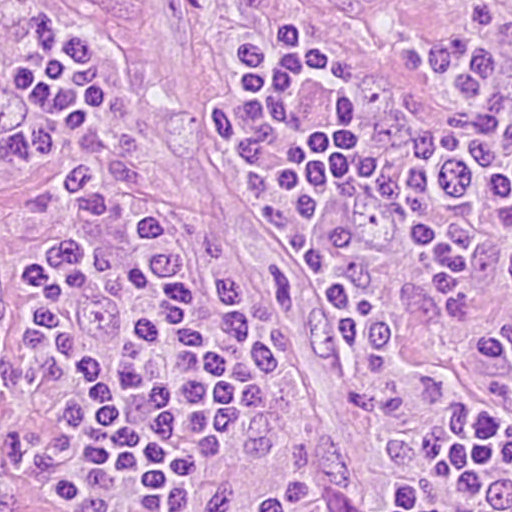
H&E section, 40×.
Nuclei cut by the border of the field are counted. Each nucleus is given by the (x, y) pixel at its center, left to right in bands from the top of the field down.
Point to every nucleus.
(44, 31), (77, 50), (121, 6), (175, 18), (193, 3), (250, 54), (288, 34), (291, 62), (315, 59), (410, 58)
(439, 58), (457, 44), (481, 14), (481, 62), (506, 32), (10, 109), (23, 77), (38, 93), (53, 69), (64, 98)
(75, 119), (83, 75), (93, 95), (118, 107), (221, 122), (252, 82), (252, 108), (275, 107), (280, 80), (341, 70)
(344, 108), (376, 93), (393, 127), (413, 104), (457, 120), (466, 85), (485, 123), (494, 102), (18, 146), (40, 139)
(78, 178), (91, 142), (122, 171), (127, 142), (182, 134), (249, 149), (255, 182), (263, 132), (288, 178), (294, 154)
(315, 172), (317, 141), (337, 164), (343, 138), (345, 188), (366, 165), (387, 187), (416, 180), (423, 145), (448, 141)
(453, 177), (480, 152), (500, 183), (507, 140), (40, 201), (54, 255), (70, 250), (92, 202), (148, 227), (212, 244)
(275, 215), (296, 241), (305, 206), (339, 236), (372, 218), (397, 211), (412, 203), (422, 233), (440, 249), (458, 235)
(484, 254), (505, 215), (1, 308), (35, 274), (45, 317), (51, 290), (74, 279), (97, 314), (100, 259), (113, 285)
(137, 277), (165, 263), (174, 314), (177, 290), (228, 291), (261, 311), (280, 285), (312, 259), (337, 295), (359, 272)
(364, 307), (418, 301), (443, 282), (456, 262), (456, 305), (9, 373), (29, 376), (33, 338), (51, 369), (63, 340)
(88, 367), (128, 377), (129, 349), (145, 328), (151, 369), (184, 359), (190, 336), (213, 362), (235, 325), (240, 372)
(262, 357), (278, 340), (320, 332), (347, 330), (374, 360), (378, 333), (488, 346), (505, 332), (32, 438), (62, 441)
(73, 413), (96, 433), (99, 393), (106, 414), (124, 436), (136, 408), (158, 395), (162, 425), (193, 390), (198, 420)
(207, 445), (221, 392), (226, 418), (250, 395), (256, 436), (362, 400), (390, 385), (393, 404), (430, 388), (432, 441)
(457, 417), (485, 425), (498, 388), (509, 431), (12, 448), (42, 460), (66, 489), (94, 506), (95, 453), (100, 478)
(124, 459), (151, 500), (153, 478), (154, 453), (177, 499), (183, 465), (219, 498), (270, 505), (294, 490), (298, 456)
(331, 461), (337, 500), (399, 452), (404, 496), (424, 484), (441, 467), (458, 455), (467, 482), (479, 452), (500, 494)
(507, 451)
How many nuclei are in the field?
The field holds 181 nuclei.